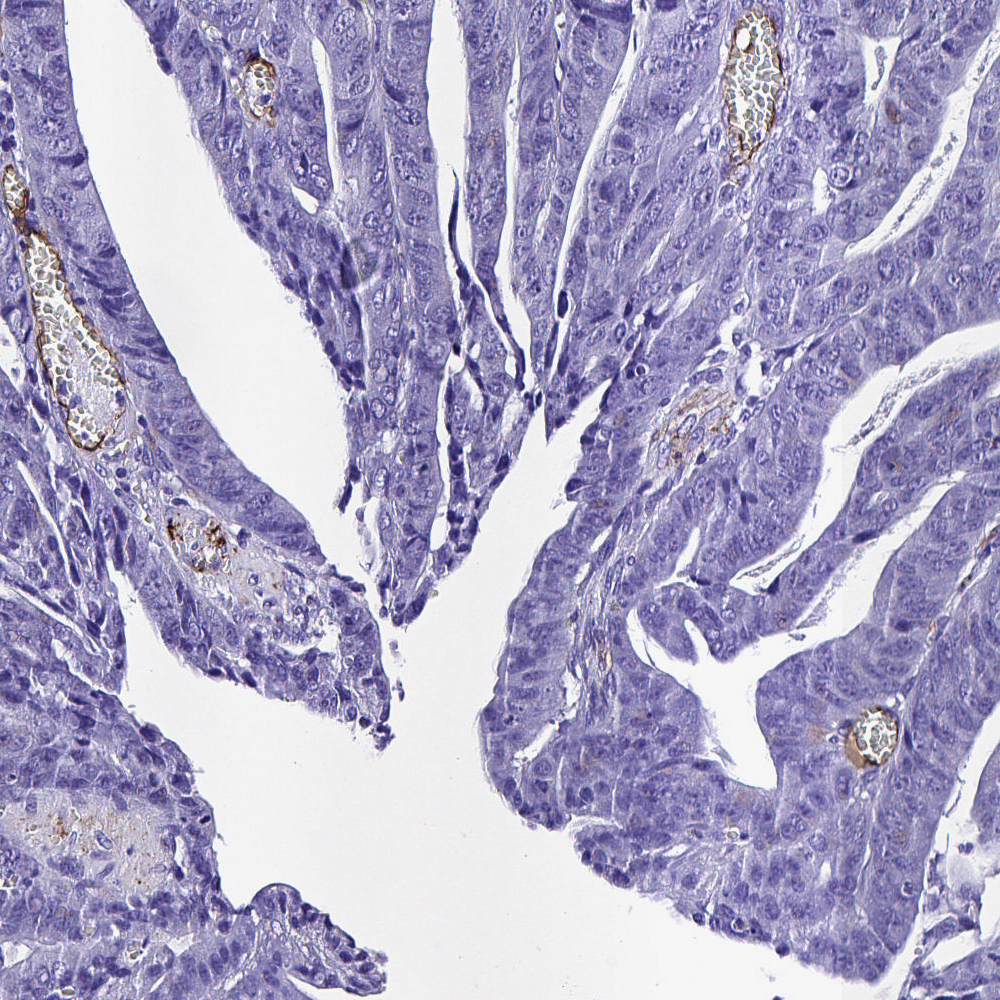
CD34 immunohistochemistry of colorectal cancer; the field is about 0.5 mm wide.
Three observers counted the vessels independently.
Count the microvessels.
About 7 (median of the three counts; range 5 to 8).